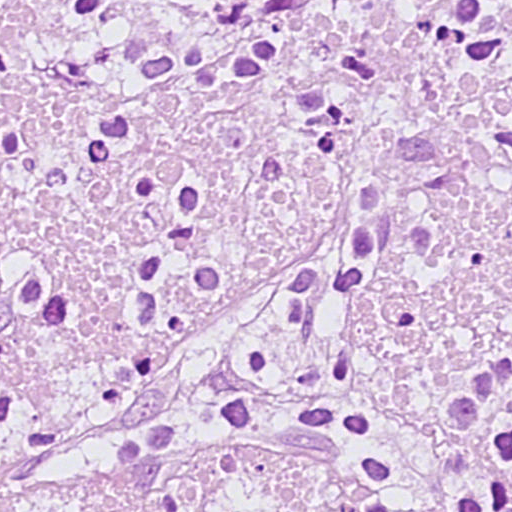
Tissue section, hematoxylin and eosin, high power.
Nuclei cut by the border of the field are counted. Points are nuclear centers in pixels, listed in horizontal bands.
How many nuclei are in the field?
The field holds 87 nuclei.
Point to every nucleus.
(85, 5) (101, 54) (134, 49) (192, 56) (231, 14) (263, 49) (276, 4) (349, 62) (424, 25) (441, 31)
(459, 36) (466, 10) (482, 48) (486, 23) (1, 65) (114, 126) (156, 66) (167, 104) (205, 77) (246, 66)
(311, 100) (334, 111) (363, 70) (468, 82) (501, 106) (9, 143) (27, 163) (55, 177) (84, 174) (98, 150)
(144, 186) (169, 171) (235, 138) (270, 169) (325, 144) (416, 149) (442, 181) (479, 154) (504, 137) (99, 192)
(180, 232) (188, 197) (279, 196) (362, 241) (368, 198) (382, 231) (420, 236) (4, 314) (31, 290) (54, 310)
(145, 307) (148, 267) (206, 277) (295, 310) (303, 280) (346, 279) (405, 318) (476, 258) (143, 366) (175, 323)
(220, 382) (256, 360) (306, 323) (308, 378) (340, 368) (483, 382) (502, 368) (3, 406) (39, 438) (109, 393)
(144, 406) (160, 436) (235, 412) (305, 438) (315, 416) (356, 423) (462, 411) (504, 444) (128, 450) (169, 503)
(227, 462) (345, 507) (361, 492) (374, 468) (376, 508) (468, 505) (498, 495)